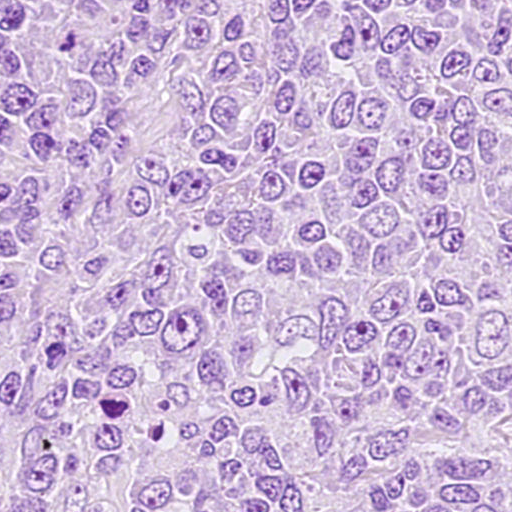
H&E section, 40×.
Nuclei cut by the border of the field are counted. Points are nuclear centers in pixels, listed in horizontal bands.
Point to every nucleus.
(1, 40) (9, 60) (12, 17) (68, 41) (137, 27) (140, 5) (157, 38) (172, 7) (195, 32) (207, 7)
(223, 61) (233, 27) (246, 51) (278, 10) (285, 55) (300, 5) (310, 60) (345, 43) (365, 25) (376, 4)
(394, 39) (403, 2) (424, 39) (454, 62) (498, 40) (18, 98) (42, 117) (79, 98) (106, 65) (113, 119)
(141, 65) (190, 94) (224, 111) (255, 80) (271, 76) (284, 97) (301, 117) (342, 109) (371, 112) (382, 66)
(406, 87) (421, 106) (463, 110) (486, 70) (498, 100) (4, 190) (5, 130) (26, 191) (41, 145) (78, 154)
(99, 138) (120, 148) (152, 171) (189, 185) (204, 133) (210, 155) (228, 162) (264, 134) (270, 185) (311, 173)
(361, 154) (389, 173) (431, 182) (435, 154) (460, 136) (462, 170) (486, 144) (7, 244) (18, 213) (69, 201)
(138, 200) (198, 251) (213, 217) (239, 225) (248, 254) (312, 230) (364, 194) (379, 219) (381, 255) (432, 221)
(451, 238) (504, 254) (506, 230) (6, 306) (8, 280) (51, 257) (93, 265) (118, 294) (153, 298) (154, 274)
(215, 294) (247, 301) (280, 263) (327, 258) (330, 319) (388, 303) (425, 301) (448, 292) (486, 290) (54, 354)
(62, 329) (94, 357) (95, 328) (120, 376) (122, 334) (145, 321) (181, 331) (212, 370) (242, 351) (296, 329)
(358, 335) (370, 375) (392, 360) (401, 336) (419, 361) (431, 326) (491, 334) (494, 378) (9, 387) (24, 394)
(34, 441) (51, 402) (65, 428) (85, 388) (108, 436) (112, 406) (157, 433) (177, 393) (189, 430) (221, 428)
(243, 396) (251, 439) (264, 399) (294, 389) (322, 434) (345, 410) (388, 443) (402, 396) (446, 421) (474, 399)
(42, 473) (70, 464) (107, 464) (154, 494) (207, 448) (230, 466) (254, 505) (269, 486) (270, 456) (290, 498)
(353, 467) (377, 497) (394, 486) (411, 469) (458, 493) (464, 468) (483, 508)
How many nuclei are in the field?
The field holds 157 nuclei.